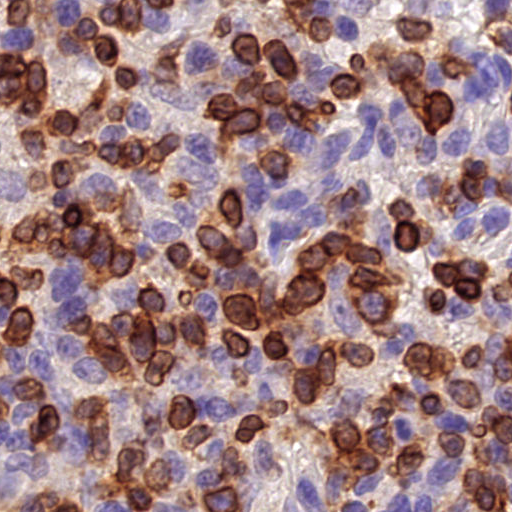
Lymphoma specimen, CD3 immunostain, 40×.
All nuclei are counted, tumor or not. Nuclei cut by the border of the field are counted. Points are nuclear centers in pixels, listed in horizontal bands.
Positive:
(18, 12); (68, 44); (85, 30); (105, 49); (110, 16); (129, 12); (160, 2); (223, 25); (246, 47); (279, 58)
(319, 29); (356, 62); (412, 28); (8, 86); (11, 65); (31, 106); (36, 77); (64, 121); (114, 112); (125, 77)
(221, 106); (243, 122); (250, 81); (274, 92); (295, 113); (327, 108); (345, 86); (405, 65); (413, 91); (438, 110)
(455, 67); (32, 141); (60, 172); (76, 147); (110, 152); (135, 150); (164, 147); (275, 163); (470, 189); (475, 169)
(25, 227); (41, 232); (54, 222); (55, 247); (72, 214); (82, 236); (106, 202); (131, 212); (177, 253); (211, 237)
(230, 206); (246, 235); (335, 241); (348, 198); (362, 253); (401, 209); (406, 236); (7, 292); (26, 278); (98, 257)
(121, 261); (151, 300); (199, 269); (232, 257); (241, 311); (268, 291); (302, 293); (312, 257); (366, 278); (372, 305)
(437, 300); (444, 273); (467, 289); (471, 268); (17, 327); (81, 325); (104, 337); (114, 360); (122, 324); (143, 341)
(158, 367); (165, 332); (193, 330); (235, 342); (239, 376); (274, 345); (326, 366); (356, 352); (418, 358); (471, 357)
(503, 367); (27, 388); (45, 424); (90, 406); (99, 437); (180, 412); (195, 436); (245, 435); (251, 421); (277, 408)
(305, 388); (345, 434); (377, 420); (378, 442); (402, 396); (429, 403); (452, 443); (463, 391); (488, 413); (503, 428)
(32, 506); (128, 462); (139, 497); (156, 475); (221, 500); (231, 463); (363, 462); (409, 460); (472, 478); (483, 452)
(485, 498)
CD3-positive cells: 121 (56% of all counted)